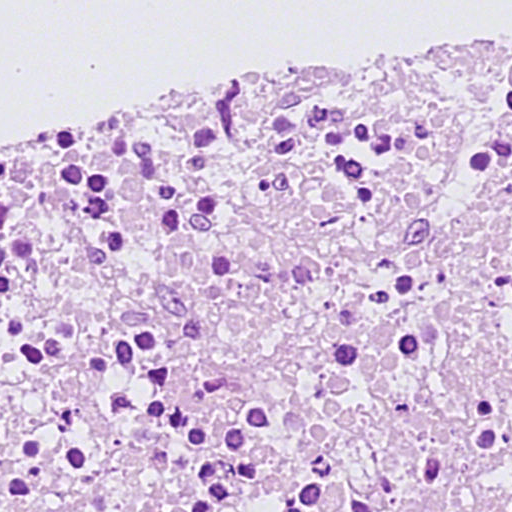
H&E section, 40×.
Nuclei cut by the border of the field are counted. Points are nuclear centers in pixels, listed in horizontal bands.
The field holds 100 nuclei.
Nuclei:
(112, 123); (224, 115); (232, 90); (281, 124); (289, 100); (319, 113); (336, 116); (509, 99); (1, 168); (41, 136)
(64, 139); (71, 173); (96, 182); (119, 147); (140, 147); (146, 166); (166, 191); (198, 162); (203, 136); (263, 184)
(279, 182); (284, 145); (333, 138); (339, 160); (352, 168); (360, 131); (382, 143); (400, 142); (420, 131); (479, 161)
(502, 149); (1, 254); (2, 213); (22, 247); (95, 206); (96, 254); (114, 240); (171, 218); (199, 221); (205, 204)
(364, 193); (417, 231); (3, 284); (31, 264); (133, 317); (169, 300); (212, 292); (220, 264); (262, 265); (263, 276)
(283, 275); (301, 274); (345, 316); (378, 296); (384, 262); (403, 283); (501, 280); (7, 356); (14, 327); (31, 352)
(51, 346); (98, 363); (123, 351); (144, 340); (158, 374); (191, 328); (345, 353); (407, 343); (30, 447); (61, 428)
(66, 416); (122, 401); (155, 408); (175, 417); (184, 421); (196, 435); (199, 393); (214, 384); (234, 438); (235, 404)
(256, 417); (402, 406); (484, 407); (486, 438); (505, 436); (17, 487); (33, 470); (75, 457); (159, 457); (199, 506)
(206, 470); (217, 490); (246, 469); (290, 501); (293, 509); (309, 493); (320, 465); (358, 506); (384, 483); (431, 466)